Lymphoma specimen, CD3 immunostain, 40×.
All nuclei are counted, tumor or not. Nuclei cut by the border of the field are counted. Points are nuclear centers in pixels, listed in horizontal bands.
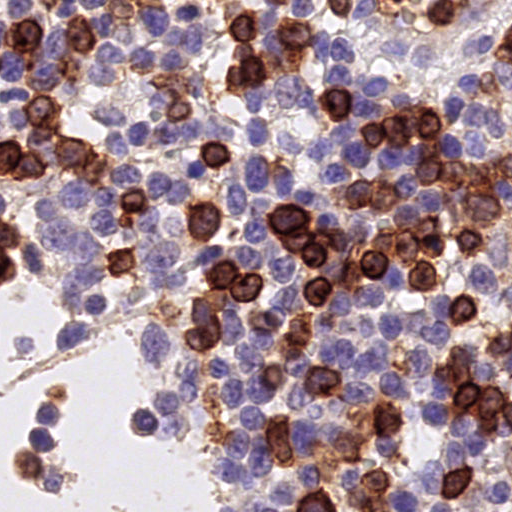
CD3-positive cells: 66 of 203 (33%)
Positive:
(27, 32), (80, 34), (241, 28), (242, 52), (276, 1), (293, 33), (339, 6), (440, 12), (505, 47), (39, 109)
(44, 76), (177, 110), (232, 76), (251, 71), (338, 101), (428, 123), (487, 81), (8, 154), (29, 166), (40, 141)
(72, 152), (215, 154), (372, 134), (396, 129), (428, 169), (506, 165), (6, 235), (132, 200), (204, 220), (288, 217)
(298, 240), (314, 255), (358, 194), (381, 195), (383, 241), (405, 216), (406, 247), (425, 227), (433, 244), (469, 240)
(483, 206), (5, 267), (121, 261), (200, 309), (217, 300), (222, 275), (247, 287), (316, 290), (373, 264), (422, 276)
(462, 309), (203, 336), (273, 374), (296, 333), (321, 379), (458, 366), (500, 343), (278, 439), (386, 420), (466, 394)
(491, 400), (507, 412), (29, 464), (315, 502), (375, 480), (456, 480)
Negative:
(1, 32), (18, 7), (56, 44), (66, 8), (91, 3), (101, 23), (110, 53), (140, 57), (154, 20), (170, 60)
(171, 36), (186, 13), (191, 38), (273, 44), (301, 7), (320, 45), (341, 51), (363, 8), (485, 43), (10, 66)
(13, 94), (16, 118), (101, 73), (108, 115), (252, 100), (286, 90), (305, 98), (340, 74), (365, 107), (375, 86)
(400, 100), (452, 108), (469, 83), (474, 114), (492, 122), (503, 74), (115, 143), (126, 173), (139, 132), (156, 184)
(166, 131), (177, 191), (191, 128), (195, 168), (256, 130), (256, 173), (282, 180), (287, 141), (320, 148), (334, 172)
(342, 131), (356, 154), (390, 157), (405, 185), (414, 154), (451, 146), (473, 143), (1, 204), (44, 209), (59, 233)
(76, 193), (85, 245), (103, 222), (104, 196), (148, 220), (162, 254), (173, 225), (208, 254), (235, 199), (254, 232)
(303, 196), (428, 199), (498, 249), (504, 192), (31, 257), (80, 277), (94, 304), (165, 278), (248, 256), (274, 316)
(283, 269), (284, 297), (339, 304), (368, 294), (394, 278), (439, 305), (483, 278), (22, 344), (72, 334), (154, 343)
(192, 369), (218, 367), (231, 327), (244, 349), (252, 364), (260, 337), (295, 363), (325, 353), (344, 354), (365, 326)
(373, 358), (388, 325), (388, 382), (418, 360), (436, 333), (484, 370), (508, 365), (41, 439), (47, 413), (144, 421)
(166, 400), (171, 423), (187, 391), (231, 391), (237, 442), (252, 417), (258, 389), (298, 397), (302, 434), (314, 411)
(356, 391), (386, 445), (434, 413), (440, 387), (458, 425), (475, 442), (502, 428), (53, 482), (227, 470), (259, 462)
(309, 476), (350, 479), (402, 500), (431, 476), (441, 507), (454, 453), (497, 493)